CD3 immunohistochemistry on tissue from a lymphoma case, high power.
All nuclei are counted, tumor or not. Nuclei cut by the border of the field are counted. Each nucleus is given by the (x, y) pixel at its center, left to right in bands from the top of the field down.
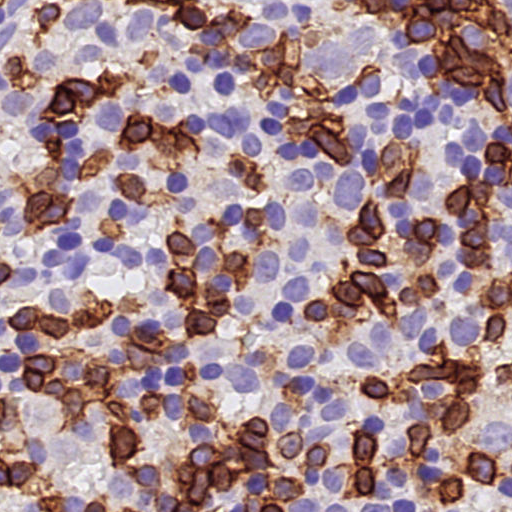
39% of the counted nuclei are positive (99 positive).
Positive:
(48, 15); (192, 16); (223, 25); (241, 63); (270, 56); (292, 52); (372, 5); (398, 4); (420, 29); (422, 11)
(434, 3); (445, 17); (448, 62); (458, 3); (459, 49); (498, 22); (13, 65); (24, 80); (61, 102); (81, 88)
(262, 80); (287, 78); (298, 126); (467, 76); (493, 94); (45, 176); (54, 148); (96, 163); (130, 186); (137, 131)
(330, 143); (399, 183); (479, 189); (495, 152); (36, 204); (51, 214); (110, 228); (180, 243); (252, 216); (360, 237)
(371, 220); (417, 251); (424, 229); (458, 200); (472, 238); (3, 270); (24, 318); (88, 297); (102, 309); (182, 280)
(218, 307); (234, 261); (316, 310); (342, 310); (348, 294); (368, 283); (371, 257); (408, 295); (427, 284); (470, 258)
(497, 292); (33, 379); (40, 362); (54, 325); (97, 374); (137, 355); (145, 339); (204, 324); (431, 371); (495, 327)
(54, 387); (72, 401); (117, 409); (122, 442); (149, 403); (198, 408); (252, 441); (257, 426); (289, 444); (364, 447)
(375, 389); (418, 437); (455, 414); (3, 476); (19, 472); (95, 507); (146, 476); (166, 502); (185, 473); (198, 485)
(202, 456); (221, 475); (258, 460); (271, 507); (285, 488); (316, 454); (364, 479); (450, 490); (481, 467)